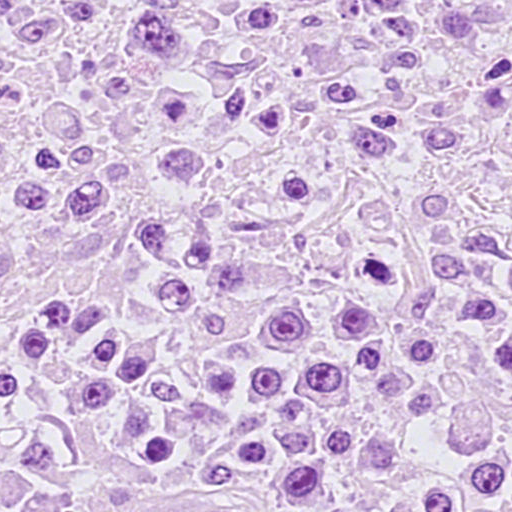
H&E section, 40×.
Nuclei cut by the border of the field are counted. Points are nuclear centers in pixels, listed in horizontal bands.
Nuclei:
(4, 6); (33, 29); (82, 10); (154, 34); (259, 17); (311, 20); (387, 3); (398, 25); (406, 59); (456, 23)
(116, 87); (173, 109); (234, 103); (269, 118); (340, 92); (383, 120); (494, 97); (497, 69); (46, 159); (82, 154)
(117, 172); (181, 163); (295, 188); (371, 143); (439, 138); (31, 195); (84, 197); (153, 236); (200, 250); (434, 203)
(483, 244); (57, 312); (87, 318); (174, 291); (230, 278); (376, 270); (447, 265); (478, 309); (34, 345); (104, 349)
(133, 367); (213, 323); (223, 381); (265, 381); (286, 326); (324, 376); (355, 320); (368, 357); (388, 383); (421, 350)
(504, 355); (7, 384); (96, 395); (136, 421); (156, 447); (164, 391); (292, 409); (294, 441); (338, 440); (419, 404)
(37, 455); (218, 475); (251, 451); (300, 480); (438, 503); (488, 477)
The field holds 66 nuclei.